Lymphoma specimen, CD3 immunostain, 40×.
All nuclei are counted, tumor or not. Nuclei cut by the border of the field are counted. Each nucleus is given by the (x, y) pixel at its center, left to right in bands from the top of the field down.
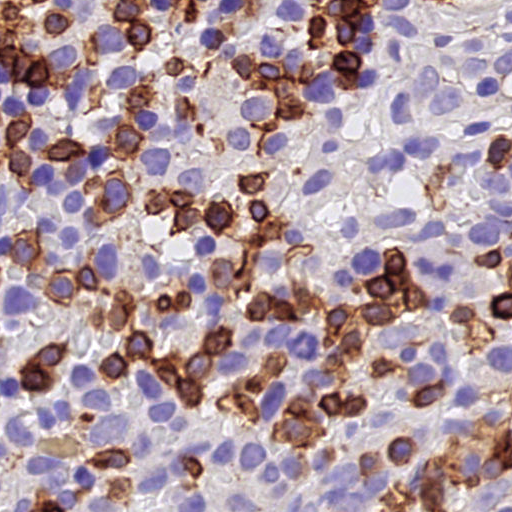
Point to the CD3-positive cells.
(7, 55) (55, 23) (126, 10) (139, 33) (316, 25) (333, 6) (346, 27) (346, 60) (349, 5) (370, 2)
(20, 67) (37, 74) (139, 96) (174, 66) (242, 65) (268, 70) (283, 87) (16, 131) (19, 162) (63, 149)
(91, 184) (129, 139) (251, 182) (497, 150) (22, 251) (156, 200) (180, 198) (186, 216) (217, 215) (257, 210)
(62, 286) (87, 278) (118, 317) (163, 302) (183, 298) (222, 273) (259, 306) (283, 310) (336, 317) (376, 312)
(379, 286) (394, 264) (413, 296) (461, 314) (488, 258) (503, 305) (33, 379) (51, 355) (114, 365) (139, 346)
(166, 375) (198, 366) (217, 340) (274, 364) (349, 341) (381, 367) (188, 391) (247, 407) (255, 384) (295, 429)
(330, 404) (354, 405) (429, 394) (109, 458) (192, 466) (368, 460) (400, 451)
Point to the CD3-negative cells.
(62, 3) (62, 56) (110, 38) (160, 3) (211, 38) (227, 50) (230, 5) (270, 45) (289, 10) (291, 60)
(362, 44) (366, 23) (393, 49) (394, 3) (403, 25) (442, 40) (503, 63) (507, 36) (509, 16) (3, 75)
(12, 106) (37, 95) (71, 94) (84, 76) (108, 121) (121, 77) (145, 118) (185, 83) (256, 107) (320, 88)
(333, 115) (366, 78) (400, 109) (426, 82) (444, 100) (473, 67) (486, 86) (37, 138) (42, 174) (55, 187)
(76, 171) (98, 155) (155, 160) (159, 132) (182, 132) (189, 179) (238, 138) (274, 142) (316, 181) (328, 146)
(377, 162) (395, 158) (421, 146) (467, 157) (476, 128) (496, 181) (1, 200) (5, 243) (19, 199) (45, 225)
(67, 236) (72, 201) (114, 195) (205, 244) (292, 236) (349, 227) (396, 217) (432, 229) (483, 234) (499, 222)
(500, 208) (508, 250) (14, 272) (17, 300) (34, 280) (49, 258) (106, 261) (150, 266) (196, 283) (213, 304)
(269, 261) (281, 291) (342, 277) (365, 261) (424, 265) (438, 303) (443, 271) (82, 375) (147, 383) (231, 362)
(250, 338) (276, 335) (303, 346) (317, 378) (396, 334) (407, 354) (421, 373) (437, 352) (448, 374) (501, 358)
(8, 387) (17, 431) (45, 417) (58, 446) (62, 409) (96, 399) (108, 430) (161, 411) (177, 423) (198, 447)
(272, 399) (382, 417) (457, 426) (465, 397) (491, 417) (22, 505) (41, 464) (54, 479) (54, 509) (66, 499)
(84, 477) (101, 505) (152, 483) (192, 504) (223, 452) (239, 504) (251, 455) (271, 473) (279, 489) (290, 467)
(295, 504) (319, 460) (332, 495) (345, 474) (375, 482) (470, 465) (492, 468)
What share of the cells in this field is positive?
33%: 67 of 204.